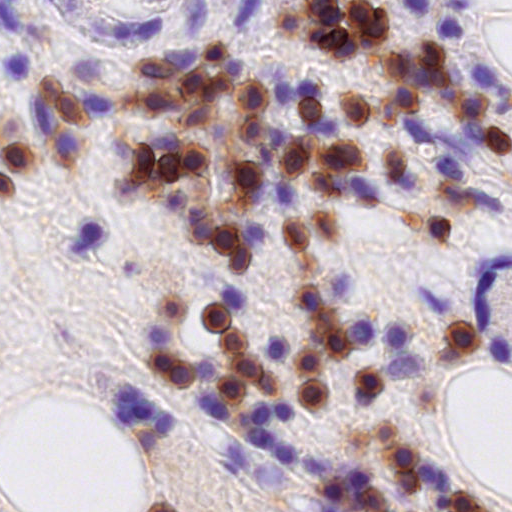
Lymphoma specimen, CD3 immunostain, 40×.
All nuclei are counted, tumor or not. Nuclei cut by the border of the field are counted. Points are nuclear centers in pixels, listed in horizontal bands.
Positive:
(214, 54); (290, 23); (315, 35); (318, 4); (329, 15); (334, 38); (345, 50); (357, 12); (365, 43); (376, 29)
(432, 56); (49, 88); (67, 107); (154, 101); (156, 69); (192, 83); (198, 115); (209, 93); (223, 84); (253, 97)
(309, 110); (352, 110); (387, 111); (394, 67); (403, 97); (420, 76); (436, 77); (447, 94); (471, 106); (3, 185)
(16, 156); (143, 161); (167, 167); (193, 160); (246, 176); (252, 130); (292, 161); (320, 183); (332, 161); (346, 153)
(394, 159); (496, 140); (195, 214); (202, 231); (225, 240); (294, 233); (324, 227); (438, 229); (451, 195); (171, 308)
(215, 318); (240, 259); (308, 300); (161, 363); (180, 373); (232, 340); (247, 368); (308, 361); (335, 343); (369, 381)
(460, 337); (231, 390); (267, 384); (311, 393); (384, 432); (333, 491); (373, 501); (403, 458); (406, 481); (462, 504)
50% of the counted nuclei are positive (70 positive).